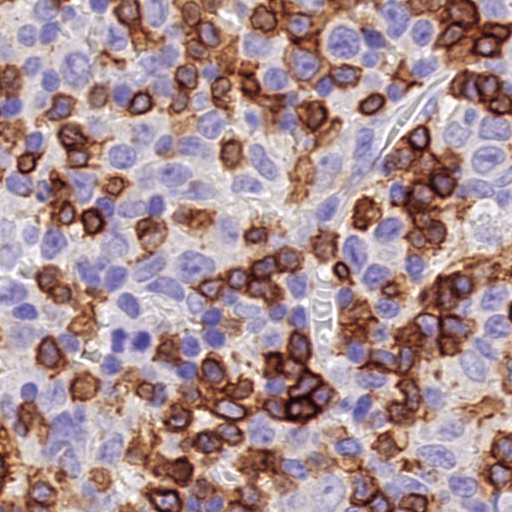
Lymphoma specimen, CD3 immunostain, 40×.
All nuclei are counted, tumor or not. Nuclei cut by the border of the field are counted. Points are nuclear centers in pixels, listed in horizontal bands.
Positive:
(127, 11), (138, 35), (190, 12), (196, 47), (208, 33), (262, 19), (283, 6), (298, 25), (303, 62), (450, 34)
(463, 11), (486, 45), (498, 30), (10, 79), (61, 107), (98, 95), (140, 103), (180, 101), (187, 74), (220, 86)
(248, 86), (311, 113), (342, 75), (371, 103), (469, 88), (487, 84), (500, 103), (11, 134), (25, 161), (71, 135)
(77, 157), (114, 185), (231, 152), (300, 177), (405, 155), (419, 137), (427, 161), (442, 184), (66, 213), (91, 221)
(151, 233), (199, 219), (255, 234), (325, 245), (365, 212), (415, 237), (422, 193), (434, 231), (47, 277), (61, 293)
(211, 286), (236, 279), (262, 288), (264, 266), (288, 261), (340, 269), (390, 289), (446, 293), (463, 284), (48, 352)
(81, 324), (165, 346), (211, 370), (272, 364), (299, 346), (305, 383), (406, 359), (427, 323), (448, 344), (455, 326)
(3, 441), (27, 412), (84, 386), (145, 390), (178, 416), (190, 391), (204, 441), (229, 433), (230, 409), (241, 389)
(273, 408), (301, 408), (320, 396), (387, 446), (397, 410), (410, 392), (2, 467), (40, 493), (100, 477), (165, 499)
(176, 469), (202, 487), (249, 495), (251, 461), (355, 509), (363, 488), (379, 504), (399, 510), (414, 501), (499, 473)
(504, 448)
43% of the counted nuclei are positive (101 positive).